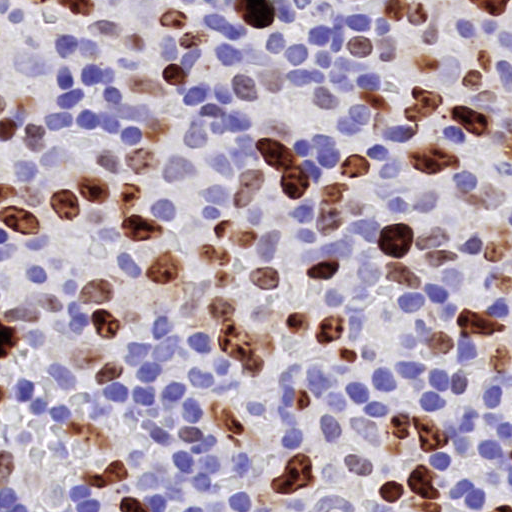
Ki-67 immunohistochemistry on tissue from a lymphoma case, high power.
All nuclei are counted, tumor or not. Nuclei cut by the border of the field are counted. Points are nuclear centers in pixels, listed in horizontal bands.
39% of the counted nuclei are positive (97 positive).
Positive:
(78, 6) (103, 27) (134, 43) (171, 18) (193, 38) (254, 12) (359, 45) (386, 48) (395, 8) (417, 14)
(425, 63) (430, 33) (484, 59) (491, 5) (1, 103) (144, 84) (173, 74) (243, 88) (271, 81) (324, 97)
(375, 101) (421, 103) (468, 118) (471, 80) (486, 96) (506, 123) (5, 128) (5, 191) (33, 136) (92, 188)
(108, 161) (140, 160) (155, 129) (247, 187) (274, 152) (276, 128) (293, 181) (333, 190) (354, 165) (397, 132)
(431, 158) (498, 137) (19, 219) (31, 195) (65, 204) (128, 197) (140, 227) (214, 254) (222, 228) (243, 237)
(328, 217) (354, 208) (394, 240) (433, 237) (470, 245) (492, 196) (492, 252) (23, 313) (49, 302) (96, 292)
(164, 268) (219, 308) (222, 278) (264, 277) (321, 268) (400, 274) (438, 256) (502, 283) (6, 339) (83, 356)
(104, 323) (109, 371) (234, 340) (253, 366) (296, 322) (329, 328) (346, 354) (440, 342) (458, 383) (476, 322)
(499, 359) (2, 392) (88, 433) (189, 434) (229, 421) (302, 399) (399, 425) (428, 434) (5, 467) (107, 475)
(131, 505) (293, 475) (358, 464) (390, 490) (422, 482) (429, 506) (503, 508)